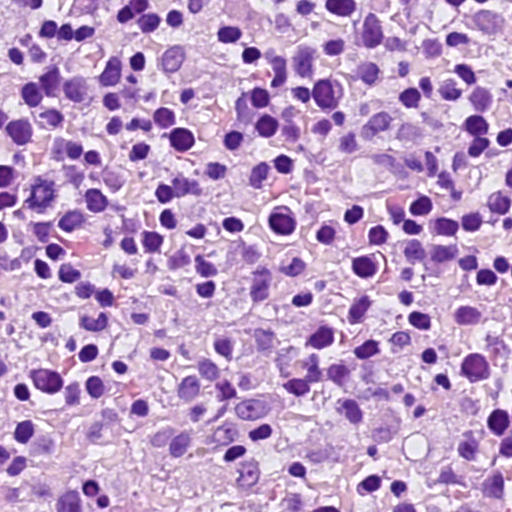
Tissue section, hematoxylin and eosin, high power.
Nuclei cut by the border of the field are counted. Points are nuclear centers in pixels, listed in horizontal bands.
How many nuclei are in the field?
The field holds 209 nuclei.
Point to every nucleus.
(15, 55); (28, 2); (36, 53); (47, 29); (65, 31); (81, 6); (83, 32); (95, 56); (124, 13); (137, 62)
(138, 4); (148, 22); (172, 58); (174, 16); (194, 5); (227, 33); (250, 54); (281, 21); (304, 6); (304, 62)
(333, 45); (340, 6); (371, 30); (394, 43); (430, 47); (454, 1); (455, 37); (480, 1); (487, 20); (1, 117)
(31, 94); (49, 81); (51, 115); (75, 89); (110, 72); (111, 101); (114, 124); (130, 92); (131, 79); (141, 122)
(150, 95); (164, 117); (186, 95); (240, 107); (259, 97); (260, 74); (266, 126); (278, 70); (289, 112); (301, 93)
(322, 126); (323, 93); (338, 117); (367, 71); (375, 124); (403, 68); (409, 96); (426, 85); (449, 90); (464, 72)
(475, 124); (480, 98); (5, 174); (18, 158); (19, 130); (36, 157); (56, 148); (73, 149); (73, 174); (92, 156)
(112, 178); (139, 151); (180, 185); (181, 138); (216, 169); (232, 139); (257, 175); (278, 188); (282, 164); (292, 132)
(309, 177); (312, 190); (347, 142); (390, 164); (409, 131); (413, 162); (431, 163); (445, 179); (458, 160); (477, 145)
(504, 136); (508, 178); (2, 232); (6, 199); (28, 252); (42, 195); (42, 231); (52, 251); (70, 220); (95, 200)
(128, 244); (129, 225); (148, 218); (150, 239); (163, 192); (167, 219); (196, 231); (231, 223); (250, 253); (281, 222)
(325, 234); (353, 214); (377, 234); (396, 206); (411, 226); (415, 250); (420, 205); (443, 252); (445, 226); (456, 194)
(471, 221); (498, 202); (507, 223); (8, 262); (41, 268); (41, 317); (68, 273); (84, 289); (103, 296); (123, 270)
(138, 317); (177, 258); (204, 266); (205, 289); (260, 283); (292, 267); (301, 298); (319, 285); (358, 306); (362, 265)
(406, 272); (406, 297); (466, 314); (467, 262); (486, 276); (501, 263); (1, 366); (46, 380); (68, 363); (70, 344)
(87, 352); (95, 322); (119, 366); (158, 353); (208, 369); (221, 346); (262, 338); (313, 372); (320, 337); (338, 372)
(365, 349); (399, 338); (418, 320); (429, 355); (443, 380); (474, 365); (20, 391); (24, 430); (41, 445); (71, 393)
(94, 386); (95, 429); (108, 414); (131, 388); (139, 407); (162, 437); (179, 444); (189, 387); (196, 412); (225, 434)
(226, 389); (251, 409); (260, 431); (296, 385); (352, 409); (385, 428); (397, 388); (408, 399); (418, 411); (498, 420)
(505, 446); (3, 455); (12, 494); (16, 465); (41, 490); (69, 501); (90, 487); (102, 500); (233, 452); (248, 472)
(294, 502); (297, 468); (324, 509); (371, 482); (397, 486); (404, 507); (446, 474); (466, 449); (493, 484)